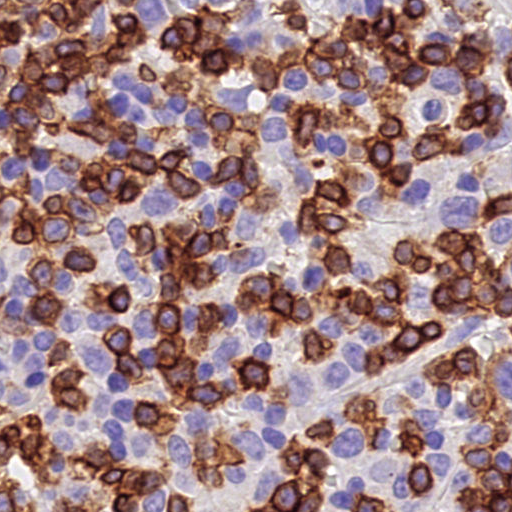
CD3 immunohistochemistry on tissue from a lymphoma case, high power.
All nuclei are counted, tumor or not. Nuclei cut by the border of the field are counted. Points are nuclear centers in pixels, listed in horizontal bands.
Positive:
(12, 32); (30, 14); (46, 31); (57, 11); (69, 47); (85, 5); (117, 52); (125, 22); (171, 37); (188, 29)
(204, 45); (212, 25); (214, 61); (288, 57); (289, 6); (296, 20); (338, 49); (384, 26); (394, 41); (414, 7)
(433, 53); (468, 58); (18, 92); (26, 119); (32, 69); (35, 96); (46, 109); (53, 82); (72, 66); (98, 64)
(146, 72); (220, 121); (260, 65); (268, 80); (306, 127); (320, 66); (348, 77); (390, 127); (415, 75); (466, 121)
(475, 85); (479, 113); (496, 103); (509, 69); (22, 143); (40, 158); (70, 164); (90, 183); (102, 132); (114, 179)
(127, 132); (129, 191); (141, 161); (170, 159); (182, 183); (227, 168); (249, 170); (330, 191); (381, 153); (399, 174)
(429, 145); (23, 232); (53, 204); (55, 229); (81, 210); (81, 228); (98, 196); (144, 240); (200, 244); (218, 240)
(307, 219); (330, 222); (403, 251); (450, 242); (502, 205); (41, 272); (45, 306); (79, 261); (119, 298); (166, 319)
(169, 286); (201, 275); (207, 317); (281, 301); (300, 309); (336, 259); (363, 304); (385, 311); (390, 290); (421, 263)
(442, 296); (462, 287); (467, 261); (486, 293); (505, 303); (58, 353); (67, 378); (120, 340); (128, 364); (166, 352)
(180, 372); (254, 373); (312, 345); (374, 362); (408, 339); (431, 329); (444, 369); (465, 359); (10, 434); (29, 444)
(31, 421); (72, 397); (145, 415); (164, 423); (204, 394); (320, 428); (359, 410); (410, 442); (477, 397); (4, 501)
(95, 457); (112, 475); (122, 503); (148, 481); (177, 504); (207, 448); (210, 475); (285, 497); (293, 460); (309, 502)
(316, 458); (369, 504); (419, 478); (471, 496); (478, 457); (479, 508); (491, 478); (500, 505)
Negative:
(10, 55); (98, 24); (149, 9); (189, 2); (217, 1); (235, 44); (252, 38); (372, 7); (439, 36); (452, 20)
(502, 40); (4, 118); (83, 113); (117, 103); (123, 80); (136, 113); (141, 92); (163, 116); (177, 103); (194, 118)
(234, 97); (280, 101); (295, 79); (352, 96); (376, 74); (431, 109); (445, 79); (13, 167); (36, 189); (55, 179)
(117, 148); (144, 142); (200, 139); (201, 170); (234, 188); (273, 129); (302, 178); (318, 141); (336, 144); (362, 181)
(415, 191); (468, 183); (471, 142); (501, 135); (115, 231); (160, 201); (208, 215); (226, 206); (247, 224); (256, 255)
(287, 231); (365, 205); (459, 210); (501, 230); (2, 270); (13, 307); (23, 287); (62, 279); (126, 264); (144, 286)
(159, 258); (189, 318); (218, 265); (228, 315); (238, 262); (257, 285); (312, 278); (361, 270); (417, 297); (19, 349)
(34, 361); (34, 378); (43, 339); (70, 320); (97, 359); (100, 321); (117, 382); (144, 325); (146, 357); (204, 370)
(224, 354); (256, 324); (262, 350); (330, 326); (337, 373); (354, 355); (370, 334); (462, 330); (504, 378); (17, 396)
(51, 415); (62, 440); (69, 420); (101, 405); (111, 428); (123, 408); (140, 443); (194, 421); (229, 385); (248, 443)
(252, 402); (273, 436); (274, 414); (298, 390); (347, 442); (382, 437); (415, 388); (425, 417); (434, 439); (444, 394)
(464, 411); (479, 435); (19, 496); (57, 462); (116, 449); (154, 501); (178, 450); (234, 473); (267, 484); (342, 500)
(354, 484); (400, 487); (437, 463); (459, 480); (501, 460)
52% of the counted nuclei are positive (138 of 263).